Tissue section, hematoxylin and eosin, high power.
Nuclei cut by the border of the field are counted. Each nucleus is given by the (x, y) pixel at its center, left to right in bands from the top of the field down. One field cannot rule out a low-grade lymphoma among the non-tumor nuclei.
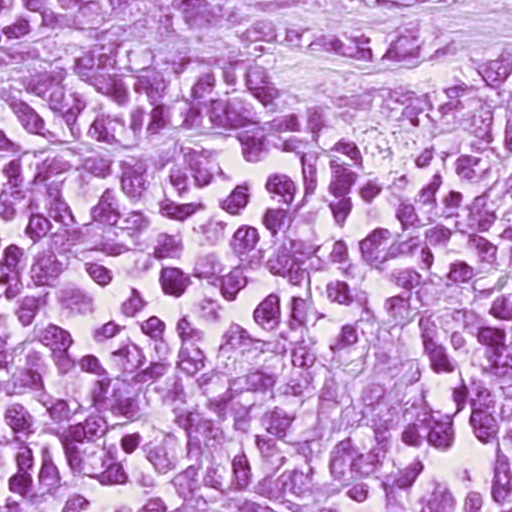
Tumor nuclei:
(5, 4); (16, 28); (52, 16); (67, 3); (108, 59); (197, 13); (260, 32); (328, 42); (363, 54); (27, 116)
(44, 81); (56, 101); (73, 111); (108, 85); (137, 119); (152, 87); (157, 118); (192, 116); (203, 85); (226, 115)
(260, 85); (285, 123); (315, 120); (410, 114); (450, 107); (455, 90); (496, 69); (7, 143); (13, 173); (50, 169)
(97, 166); (101, 129); (133, 178); (179, 181); (199, 167); (253, 145); (281, 187); (308, 175); (340, 190); (347, 150)
(369, 191); (431, 188); (466, 166); (507, 135); (8, 210); (38, 226); (57, 203); (68, 237); (105, 210); (165, 247)
(178, 209); (236, 200); (244, 242); (274, 219); (302, 249); (339, 252); (372, 242); (406, 215); (438, 235); (453, 199)
(480, 213); (482, 248); (506, 233); (11, 258); (11, 291); (28, 309); (44, 269); (73, 299); (99, 273); (133, 304)
(174, 281); (206, 266); (210, 309); (230, 283); (268, 312); (285, 266); (296, 313); (339, 292); (408, 279); (427, 256)
(460, 272); (501, 308); (6, 355); (31, 379); (58, 346); (91, 365); (109, 330); (128, 356); (149, 373); (152, 326)
(189, 349); (238, 338); (263, 381); (298, 383); (301, 357); (345, 338); (439, 360); (456, 340); (492, 338); (17, 418)
(59, 410); (77, 432); (96, 427); (125, 407); (175, 391); (189, 421); (222, 402); (242, 418); (273, 432); (410, 435)
(440, 434); (460, 395); (483, 424); (12, 504); (20, 483); (25, 459); (48, 468); (70, 452); (76, 503); (111, 475)
(154, 505); (160, 459); (186, 483); (240, 472); (252, 506); (273, 483); (301, 481); (368, 461); (408, 475); (441, 498)
(473, 501); (500, 476)
Non-tumor nuclei:
(294, 34); (391, 55); (412, 52); (442, 50); (228, 76); (424, 158); (110, 248); (99, 401); (103, 384); (130, 442)
(359, 491)
Diffuse large B-cell lymphoma.
132 of 143 nuclei (92%) belong to lymphoma cells.
The typical tumor nucleus covers about 1.8 times the area of a non-tumor nucleus.